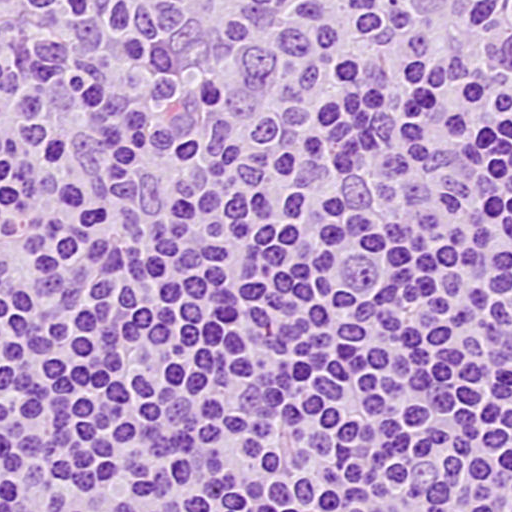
Tissue section, hematoxylin and eosin, high power.
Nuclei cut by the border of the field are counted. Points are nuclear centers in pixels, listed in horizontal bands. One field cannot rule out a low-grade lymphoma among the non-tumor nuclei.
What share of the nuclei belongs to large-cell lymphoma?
None of the 399 nuclei belongs to large-cell lymphoma.
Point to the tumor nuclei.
None.
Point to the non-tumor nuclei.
(7, 25); (20, 50); (41, 2); (47, 19); (50, 51); (77, 5); (87, 33); (101, 5); (103, 61); (119, 15)
(133, 48); (144, 22); (159, 59); (168, 16); (197, 53); (207, 5); (211, 35); (220, 52); (235, 31); (258, 61)
(259, 13); (260, 1); (279, 2); (292, 42); (310, 11); (325, 36); (325, 57); (360, 3); (367, 22); (383, 35)
(392, 1); (397, 18); (418, 45); (426, 5); (460, 6); (481, 10); (491, 24); (491, 55); (506, 54); (7, 79)
(28, 106); (43, 70); (59, 94); (75, 83); (90, 70); (93, 94); (97, 117); (114, 105); (133, 79); (134, 119)
(163, 88); (181, 125); (189, 101); (209, 93); (240, 103); (253, 83); (289, 67); (290, 95); (294, 115); (308, 77)
(328, 113); (346, 70); (351, 102); (360, 119); (372, 98); (374, 74); (381, 125); (392, 101); (413, 71); (418, 101)
(435, 76); (435, 114); (455, 69); (455, 125); (472, 91); (479, 77); (499, 78); (503, 101); (505, 127); (4, 169)
(10, 145); (22, 170); (28, 188); (32, 134); (47, 183); (54, 149); (82, 141); (87, 162); (98, 186); (115, 171)
(123, 154); (124, 189); (137, 139); (161, 139); (183, 189); (186, 149); (197, 177); (215, 168); (218, 136); (226, 184)
(229, 154); (249, 173); (259, 158); (263, 130); (284, 163); (287, 137); (309, 173); (312, 145); (339, 130); (345, 156)
(358, 160); (366, 139); (383, 190); (394, 164); (410, 131); (417, 151); (438, 159); (454, 186); (466, 170); (471, 153)
(485, 137); (485, 185); (496, 167); (501, 149); (508, 184); (7, 195); (8, 227); (21, 205); (33, 244); (34, 223)
(52, 228); (66, 247); (70, 196); (80, 234); (87, 218); (97, 250); (99, 213); (131, 222); (132, 252); (148, 195)
(162, 239); (177, 227); (182, 209); (208, 201); (213, 230); (213, 253); (235, 206); (238, 228); (252, 252); (260, 206)
(264, 234); (274, 255); (287, 234); (293, 205); (302, 248); (314, 216); (332, 235); (333, 206); (355, 193); (357, 224)
(372, 242); (397, 233); (398, 255); (415, 193); (418, 242); (428, 222); (435, 235); (446, 255); (449, 202); (456, 236)
(476, 217); (481, 237); (493, 206); (507, 225); (509, 205); (2, 266); (2, 307); (5, 286); (21, 300); (45, 264)
(48, 285); (48, 314); (70, 297); (78, 273); (100, 289); (102, 311); (112, 261); (119, 315); (126, 297); (136, 270)
(155, 265); (165, 315); (170, 292); (187, 260); (190, 312); (194, 286); (218, 286); (225, 314); (248, 269); (251, 290)
(259, 316); (265, 270); (273, 300); (282, 282); (289, 308); (300, 271); (303, 291); (317, 315); (322, 286); (323, 261)
(342, 299); (358, 272); (364, 310); (382, 314); (384, 294); (399, 277); (400, 303); (410, 292); (425, 262); (425, 284)
(434, 310); (450, 282); (462, 316); (468, 256); (478, 266); (478, 298); (499, 313); (501, 260); (501, 282); (5, 375)
(12, 350); (22, 325); (39, 344); (53, 368); (58, 331); (80, 375); (81, 345); (85, 321); (94, 361); (99, 379)
(107, 348); (109, 334); (112, 361); (136, 324); (141, 355); (158, 333); (164, 355); (174, 374); (177, 349); (188, 335)
(195, 382); (203, 359); (211, 333); (219, 360); (220, 378); (233, 343); (240, 367); (260, 363); (264, 379); (275, 343)
(282, 376); (289, 331); (301, 371); (302, 324); (319, 339); (336, 371); (345, 351); (350, 332); (357, 363); (366, 382)
(377, 358); (381, 336); (391, 324); (393, 337); (400, 366); (414, 345); (419, 380); (437, 335); (440, 371); (449, 356)
(471, 345); (472, 371); (480, 322); (492, 333); (501, 351); (2, 411); (4, 446); (15, 429); (28, 385); (30, 408)
(33, 446); (59, 404); (60, 420); (61, 436); (62, 385); (82, 407); (85, 430); (100, 421); (101, 447); (110, 411)
(116, 392); (123, 432); (141, 386); (149, 411); (150, 431); (161, 447); (165, 395); (177, 410); (182, 441); (190, 423)
(208, 432); (211, 409); (234, 423); (249, 398); (252, 447); (260, 428); (269, 403); (291, 414); (298, 433); (312, 404)
(320, 442); (327, 387); (329, 417); (347, 431); (366, 433); (373, 404); (389, 409); (389, 427); (391, 387); (396, 443)
(414, 415); (422, 447); (437, 388); (443, 402); (461, 445); (464, 416); (466, 395); (469, 431); (489, 412); (494, 438)
(498, 390); (507, 418); (4, 506); (7, 490); (12, 462); (17, 506); (32, 475); (45, 485); (55, 501); (60, 469)
(80, 456); (83, 479); (96, 501); (105, 470); (122, 507); (135, 464); (153, 484); (170, 506); (180, 471); (195, 504)
(202, 456); (213, 466); (213, 488); (228, 480); (232, 500); (254, 489); (266, 508); (270, 461); (280, 494); (289, 510)
(300, 458); (303, 491); (328, 500); (329, 475); (341, 455); (352, 472); (353, 496); (355, 510); (359, 451); (369, 476)
(376, 509); (378, 458); (379, 489); (391, 508); (396, 473); (403, 501); (406, 459); (413, 491); (423, 474); (433, 508)
(437, 493); (451, 469); (463, 495); (479, 468); (481, 492); (482, 508); (498, 502); (500, 478); (506, 459)